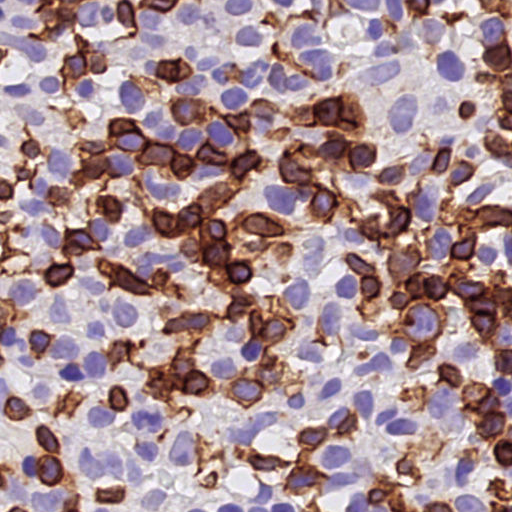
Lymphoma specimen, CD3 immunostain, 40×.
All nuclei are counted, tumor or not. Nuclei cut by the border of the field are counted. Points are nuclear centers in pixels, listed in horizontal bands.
Positive:
(125, 13) (159, 3) (419, 5) (498, 57) (77, 65) (97, 64) (121, 126) (168, 70) (184, 111) (238, 120)
(329, 110) (466, 110) (504, 118) (507, 82) (507, 100) (5, 189) (22, 174) (30, 148) (94, 166) (95, 146)
(130, 141) (156, 154) (181, 164) (211, 154) (244, 163) (292, 169) (331, 148) (360, 156) (392, 174) (441, 161)
(462, 173) (495, 142) (79, 238) (111, 208) (164, 222) (188, 217) (189, 247) (209, 252) (217, 228) (261, 225)
(321, 203) (371, 227) (399, 222) (463, 248) (57, 273) (129, 281) (160, 277) (239, 271) (358, 264) (369, 286)
(397, 300) (402, 262) (415, 284) (434, 287) (469, 288) (481, 306) (38, 341) (119, 352) (181, 364) (185, 323)
(194, 383) (250, 349) (268, 374) (273, 329) (420, 357) (421, 322) (449, 374) (484, 323) (503, 360) (16, 408)
(46, 439) (70, 402) (117, 398) (245, 389) (312, 435) (346, 424) (474, 393) (488, 404) (492, 424) (49, 469)
(109, 495) (264, 462) (300, 479) (376, 495) (405, 464) (437, 507) (503, 452)
CD3-positive cells: 87 (43% of all counted)